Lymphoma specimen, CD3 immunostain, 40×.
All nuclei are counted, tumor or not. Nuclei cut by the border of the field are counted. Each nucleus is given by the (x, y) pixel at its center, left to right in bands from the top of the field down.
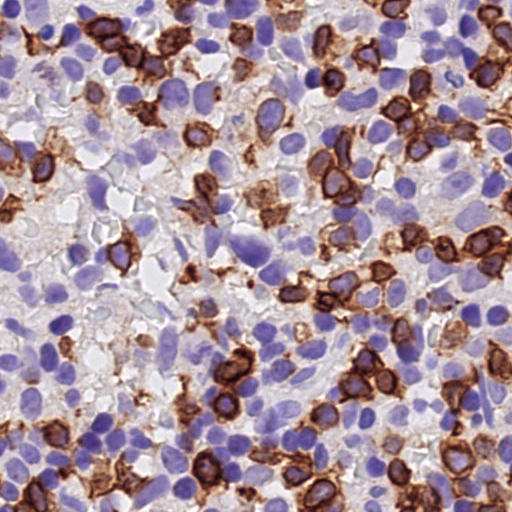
Positive:
(104, 26) (112, 42) (133, 55) (174, 40) (184, 14) (241, 34) (321, 41) (367, 56) (393, 6) (488, 13)
(503, 34) (154, 65) (242, 68) (332, 82) (396, 109) (408, 125) (419, 83) (489, 72) (44, 168) (195, 136)
(206, 183) (319, 163) (336, 182) (342, 150) (418, 149) (438, 138) (465, 131) (121, 255) (198, 209) (338, 237)
(345, 201) (409, 235) (445, 249) (484, 239) (508, 202) (293, 293) (325, 300) (344, 283) (381, 271) (491, 263)
(235, 365) (364, 360) (386, 380) (400, 331) (496, 360) (56, 433) (226, 406) (324, 414) (354, 386) (454, 393)
(457, 429) (483, 446) (35, 497) (205, 469) (265, 456) (294, 475) (319, 492) (333, 507) (398, 472) (430, 501)
(456, 459) (493, 507) (496, 491)
26% of the counted nuclei are positive (63 positive).